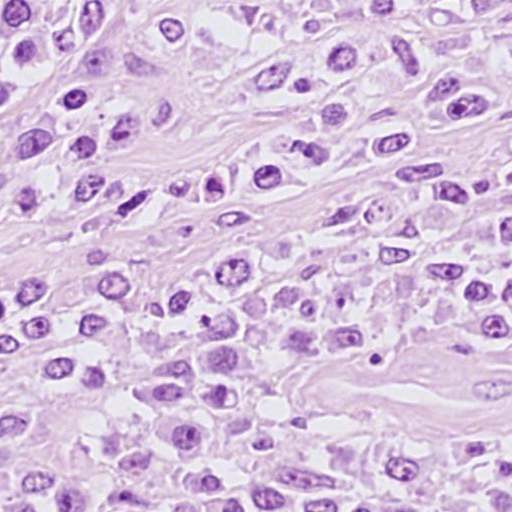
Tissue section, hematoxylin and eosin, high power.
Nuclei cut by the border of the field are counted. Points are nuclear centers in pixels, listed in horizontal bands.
Nuclei:
(16, 12) (24, 51) (64, 38) (90, 18) (97, 61) (170, 28) (249, 12) (311, 26) (341, 59) (381, 6)
(403, 54) (3, 93) (74, 98) (136, 64) (161, 113) (273, 75) (301, 84) (333, 113) (381, 113) (445, 87)
(465, 106) (33, 142) (84, 147) (88, 186) (114, 189) (123, 133) (179, 187) (213, 187) (267, 176) (310, 150)
(393, 142) (418, 172) (481, 185) (508, 179) (27, 198) (131, 203) (232, 218) (341, 216) (378, 210) (392, 254)
(408, 229) (452, 192) (505, 229) (2, 308) (31, 290) (96, 256) (114, 285) (156, 309) (179, 301) (231, 272)
(255, 307) (284, 296) (307, 307) (309, 270) (445, 270) (475, 290) (506, 291) (7, 343) (36, 327) (59, 367)
(90, 324) (93, 376) (173, 367) (218, 326) (223, 359) (299, 340) (348, 337) (374, 358) (494, 326) (11, 423)
(168, 392) (185, 436) (215, 395) (263, 442) (300, 422) (491, 389) (37, 482) (69, 500) (125, 498) (136, 460)
(209, 482) (232, 505) (266, 498) (301, 478) (320, 505) (362, 509) (402, 468) (475, 448) (504, 467)
The field holds 89 nuclei.